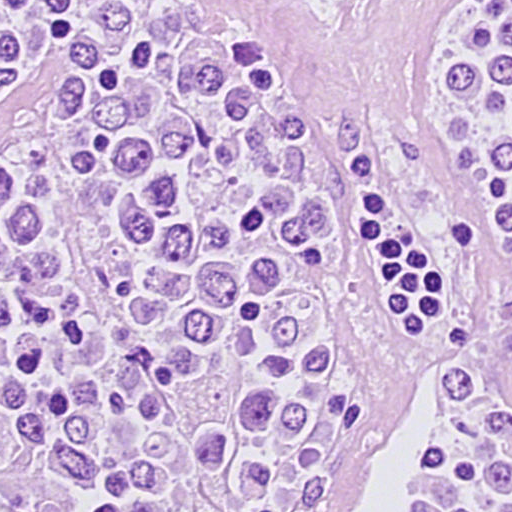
Tissue section, hematoxylin and eosin, high power.
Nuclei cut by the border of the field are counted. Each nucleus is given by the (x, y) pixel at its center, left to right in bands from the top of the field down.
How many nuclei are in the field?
The field holds 120 nuclei.
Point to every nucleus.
(8, 47), (16, 2), (58, 4), (59, 27), (83, 54), (114, 16), (141, 54), (163, 63), (172, 21), (246, 52)
(481, 36), (495, 6), (507, 33), (7, 76), (71, 93), (107, 78), (110, 112), (142, 104), (184, 78), (209, 78)
(238, 102), (260, 78), (293, 127), (460, 76), (495, 101), (501, 68), (4, 184), (36, 184), (37, 157), (83, 161)
(100, 142), (108, 190), (132, 154), (162, 189), (175, 143), (202, 135), (223, 154), (252, 137), (293, 163), (347, 135)
(360, 164), (409, 150), (458, 128), (464, 158), (480, 173), (496, 186), (502, 156), (24, 221), (139, 227), (177, 242)
(216, 235), (252, 219), (274, 202), (293, 230), (312, 255), (313, 214), (370, 229), (373, 203), (390, 248), (406, 238)
(461, 233), (504, 216), (508, 243), (3, 312), (26, 273), (27, 304), (41, 314), (44, 263), (70, 303), (124, 288)
(141, 309), (165, 282), (219, 285), (250, 310), (266, 270), (391, 270), (397, 301), (410, 281), (415, 259), (428, 305)
(431, 281), (28, 359), (73, 331), (121, 334), (140, 357), (162, 374), (182, 360), (198, 324), (244, 340), (277, 364)
(285, 329), (316, 357), (412, 323), (457, 383), (458, 336), (14, 393), (30, 426), (57, 403), (75, 428), (85, 392)
(115, 402), (148, 404), (156, 444), (256, 407), (293, 415), (337, 402), (350, 414), (498, 420), (75, 462), (105, 508)
(116, 483), (142, 473), (211, 448), (258, 472), (307, 456), (311, 490), (422, 506), (431, 457), (464, 470), (498, 474)